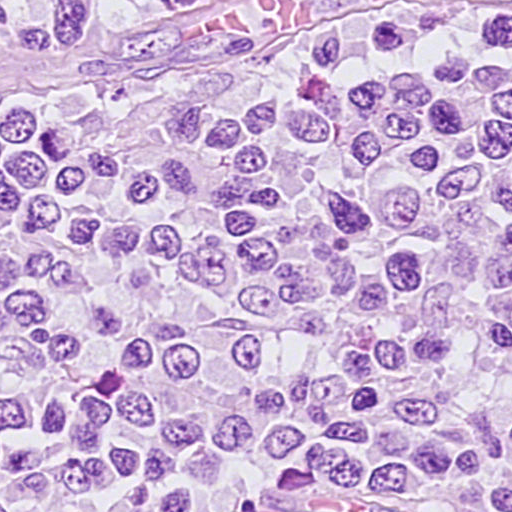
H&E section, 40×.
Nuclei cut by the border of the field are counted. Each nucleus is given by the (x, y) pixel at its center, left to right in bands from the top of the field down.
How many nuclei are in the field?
The field holds 125 nuclei.
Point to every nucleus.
(2, 16); (36, 38); (68, 20); (151, 42); (185, 1); (192, 32); (213, 24); (234, 21); (239, 45); (266, 4)
(285, 11); (302, 13); (319, 56); (331, 48); (386, 36); (428, 20); (498, 30); (17, 125); (93, 67); (149, 71)
(188, 121); (210, 86); (259, 117); (307, 125); (313, 86); (328, 105); (361, 97); (376, 88); (400, 127); (410, 89)
(444, 116); (452, 69); (490, 75); (503, 102); (26, 168); (52, 145); (69, 177); (102, 164); (143, 188); (177, 175)
(223, 133); (231, 191); (249, 159); (365, 147); (423, 157); (459, 180); (464, 150); (497, 138); (7, 196); (42, 213)
(82, 229); (120, 239); (166, 240); (238, 222); (257, 253); (264, 196); (285, 233); (322, 251); (340, 243); (346, 213)
(399, 206); (471, 213); (505, 198); (508, 232); (6, 271); (25, 306); (38, 263); (60, 272); (189, 265); (211, 261)
(259, 300); (284, 269); (289, 293); (372, 297); (403, 271); (435, 304); (38, 334); (62, 346); (106, 320); (107, 382)
(136, 353); (169, 332); (180, 360); (231, 323); (247, 351); (312, 323); (357, 365); (364, 343); (389, 353); (431, 347)
(501, 335); (11, 413); (53, 417); (85, 437); (95, 409); (136, 408); (181, 432); (232, 433); (269, 400); (283, 440)
(299, 387); (316, 413); (329, 388); (347, 430); (364, 398); (393, 441); (416, 411); (479, 422); (492, 445); (18, 459)
(35, 481); (75, 477); (94, 465); (124, 459); (138, 494); (152, 468); (175, 501); (247, 506); (293, 479); (324, 456)
(346, 473); (388, 477); (430, 458); (467, 462); (501, 499)